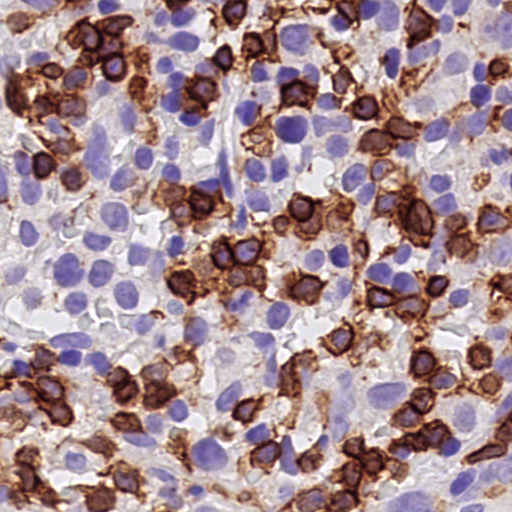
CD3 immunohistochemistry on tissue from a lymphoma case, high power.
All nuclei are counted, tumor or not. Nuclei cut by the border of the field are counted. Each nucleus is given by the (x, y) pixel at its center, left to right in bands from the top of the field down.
Positive:
(18, 21) (90, 35) (109, 46) (117, 25) (175, 3) (222, 58) (233, 11) (251, 45) (270, 39) (346, 9)
(417, 22) (51, 70) (71, 106) (75, 77) (114, 66) (137, 86) (203, 90) (295, 93) (341, 79) (365, 108)
(498, 65) (42, 164) (70, 176) (258, 138) (373, 140) (400, 128) (174, 193) (181, 213) (200, 201) (248, 250)
(280, 223) (300, 207) (311, 225) (345, 209) (362, 247) (419, 217) (454, 221) (459, 245) (491, 220) (181, 282)
(222, 257) (236, 276) (258, 275) (307, 288) (379, 297) (410, 305) (437, 285) (505, 284) (42, 358) (116, 376)
(155, 371) (289, 379) (338, 339) (422, 362) (442, 379) (479, 356) (50, 387) (55, 410) (100, 445) (125, 391)
(126, 422) (157, 393) (245, 409) (408, 417) (410, 440) (422, 398) (433, 435) (489, 384) (505, 429) (27, 477)
(29, 455) (100, 499) (126, 482) (266, 453) (311, 459) (311, 500) (344, 500) (351, 475) (362, 454) (487, 452)
CD3-positive cells: 80 (40% of all counted)